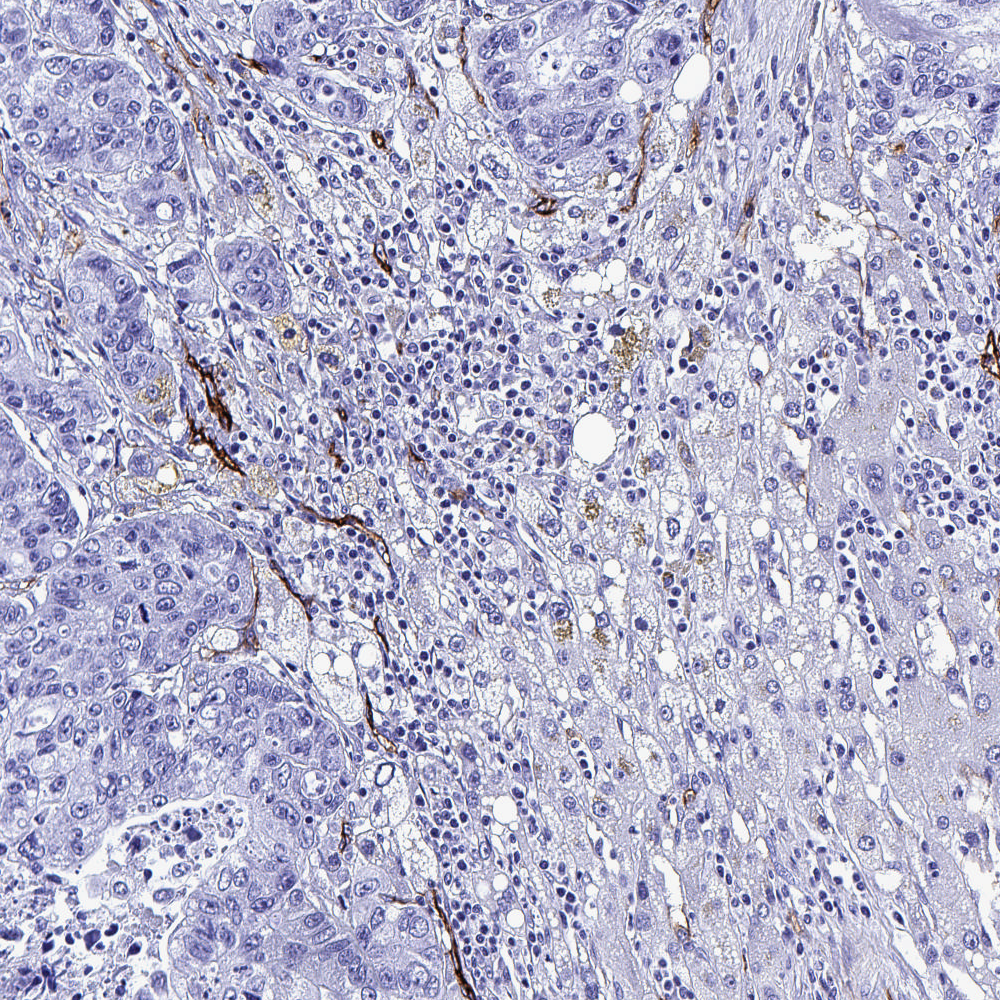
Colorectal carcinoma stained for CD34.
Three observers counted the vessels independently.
Vessel count, median: 27
Range across observers: 20 to 31
Microvessel density: about 110 per mm²